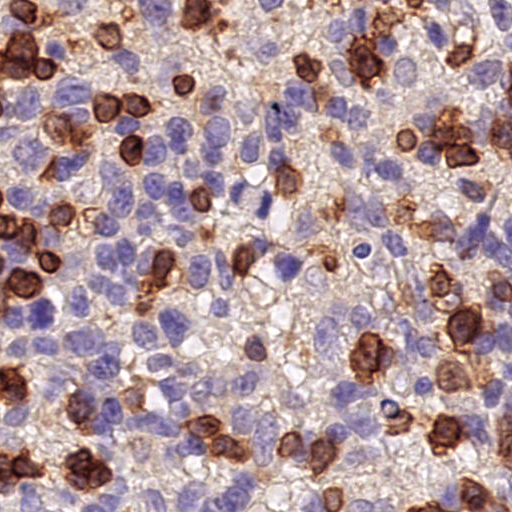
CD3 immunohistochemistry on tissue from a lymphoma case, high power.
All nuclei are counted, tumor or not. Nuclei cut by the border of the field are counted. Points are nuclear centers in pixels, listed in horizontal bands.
Positive:
(21, 46); (22, 9); (107, 35); (195, 12); (366, 62); (460, 54); (14, 68); (43, 68); (56, 126); (106, 106)
(135, 103); (182, 84); (306, 67); (446, 126); (131, 149); (286, 181); (406, 139); (460, 154); (504, 135); (7, 226)
(28, 234); (61, 215); (198, 198); (441, 225); (24, 283); (49, 261); (162, 263); (243, 259); (329, 262); (439, 282)
(500, 284); (367, 352); (450, 375); (462, 325); (12, 384); (78, 406); (134, 397); (203, 424); (225, 446); (289, 443)
(445, 431); (505, 436); (4, 470); (26, 467); (76, 480); (79, 460); (98, 475); (320, 454); (332, 499); (428, 508)
(473, 494)
Negative:
(54, 49); (68, 6); (126, 59); (155, 9); (269, 3); (335, 28); (355, 19); (385, 46); (436, 34); (500, 13)
(6, 106); (28, 103); (71, 89); (77, 114); (125, 125); (212, 99); (272, 121); (286, 118); (302, 96); (337, 108)
(340, 72); (357, 118); (405, 71); (422, 121); (484, 73); (7, 131); (29, 154); (62, 168); (79, 158); (154, 150)
(154, 184); (175, 190); (177, 128); (177, 146); (190, 169); (213, 181); (214, 138); (236, 191); (250, 147); (276, 158)
(342, 152); (388, 169); (428, 152); (470, 188); (14, 251); (18, 197); (106, 224); (122, 198); (124, 250); (143, 229)
(145, 209); (181, 212); (259, 245); (263, 205); (355, 210); (361, 249); (375, 212); (393, 242); (466, 246); (481, 226)
(489, 245); (504, 255); (508, 227); (13, 316); (41, 312); (78, 300); (98, 283); (105, 257); (116, 294); (198, 269)
(220, 306); (223, 269); (286, 265); (360, 316); (447, 302); (493, 301); (17, 346); (44, 344); (84, 340); (103, 367)
(112, 348); (144, 335); (157, 361); (172, 325); (243, 383); (255, 348); (324, 333); (424, 346); (483, 343); (504, 336)
(15, 416); (100, 425); (112, 409); (152, 424); (172, 388); (178, 408); (190, 446); (201, 389); (242, 421); (264, 440)
(335, 432); (349, 392); (366, 427); (389, 407); (422, 384); (475, 427); (493, 391); (28, 499); (93, 508); (110, 501)
(152, 499); (186, 497); (236, 498); (244, 480); (360, 506)
CD3-positive cells: 51 of 166 (31%)